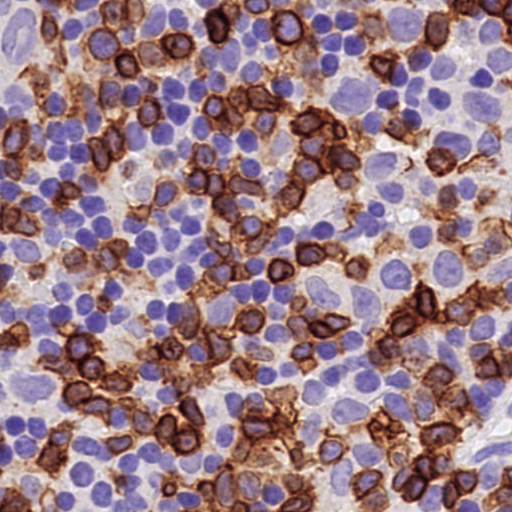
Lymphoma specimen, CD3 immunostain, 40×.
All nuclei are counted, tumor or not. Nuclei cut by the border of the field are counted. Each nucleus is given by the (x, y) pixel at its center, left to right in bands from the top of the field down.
Positive:
(48, 29) (50, 4) (103, 43) (111, 10) (134, 10) (150, 53) (177, 45) (216, 25) (229, 9) (256, 5)
(287, 28) (372, 26) (436, 28) (464, 5) (491, 5) (507, 11) (54, 103) (108, 93) (126, 65) (130, 95)
(146, 83) (148, 112) (214, 106) (233, 117) (239, 99) (262, 99) (264, 122) (306, 123) (382, 65) (12, 168)
(15, 139) (70, 190) (98, 152) (113, 139) (197, 179) (204, 156) (215, 185) (244, 185) (308, 170) (311, 145)
(339, 129) (346, 160) (346, 181) (395, 128) (439, 162) (23, 225) (119, 247) (140, 210) (165, 193) (217, 243)
(225, 207) (251, 226) (291, 195) (310, 254) (447, 196) (447, 231) (492, 243) (37, 270) (74, 256) (102, 303)
(107, 259) (221, 273) (279, 269) (298, 303) (355, 268) (425, 302) (461, 310) (479, 257) (20, 333) (68, 330)
(78, 347) (92, 368) (116, 381) (149, 369) (171, 348) (189, 320) (216, 344) (252, 320) (298, 326) (302, 350)
(319, 329) (388, 346) (402, 325) (441, 374) (487, 369) (60, 436) (77, 392) (96, 405) (118, 443) (142, 422)
(165, 428) (186, 440) (191, 410) (256, 428) (385, 426) (438, 433) (50, 457) (168, 488) (205, 490) (223, 484)
(239, 507) (247, 483) (293, 482) (297, 503) (330, 451) (365, 480) (374, 499) (397, 454) (401, 477) (415, 487)
(424, 467) (441, 463) (450, 495) (465, 480) (499, 495) (505, 508) (509, 473)
40% of the counted nuclei are positive (117 positive).